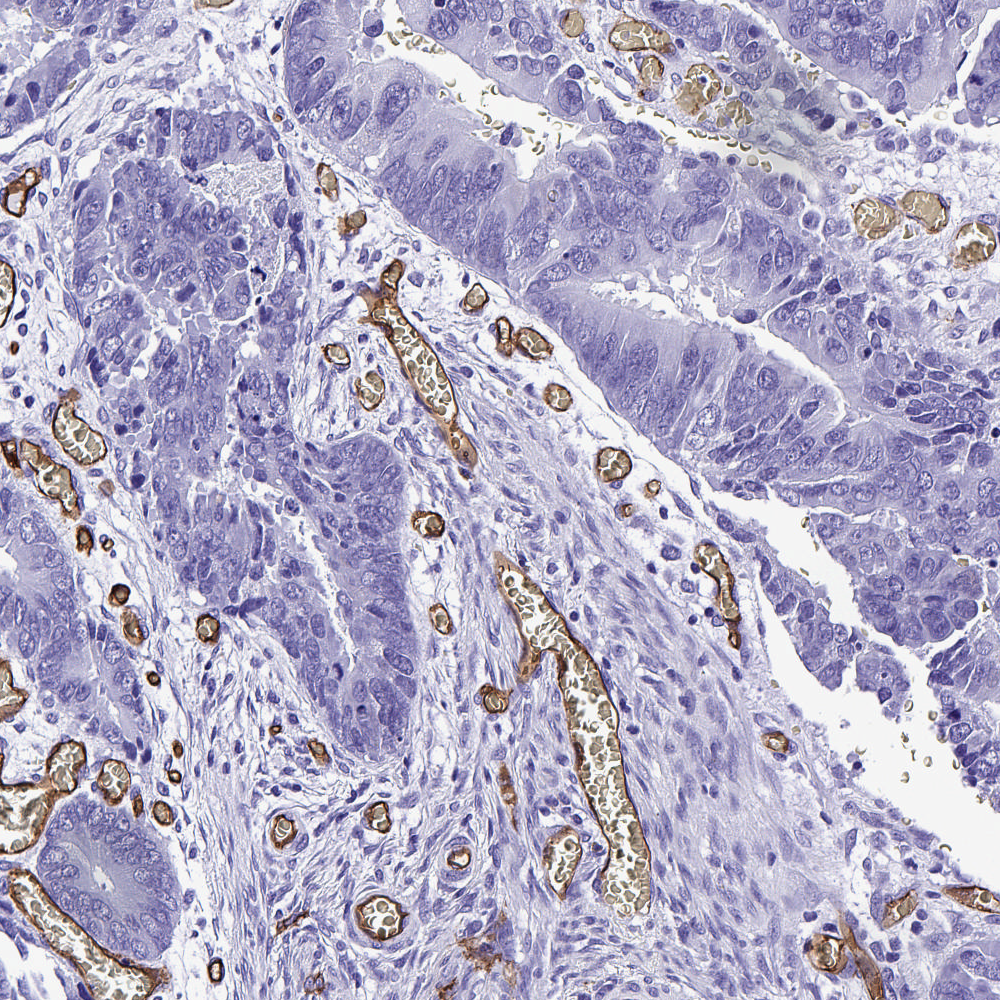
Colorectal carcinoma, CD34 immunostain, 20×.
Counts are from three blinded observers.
The field holds about 57 CD34-positive vessels, or roughly 230 per mm². The observers' counts ran from 55 to 65.